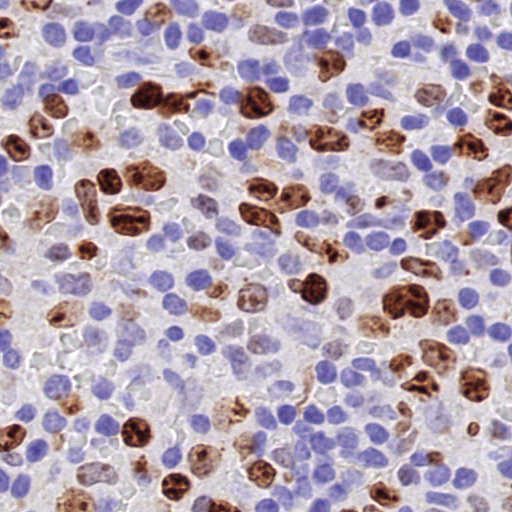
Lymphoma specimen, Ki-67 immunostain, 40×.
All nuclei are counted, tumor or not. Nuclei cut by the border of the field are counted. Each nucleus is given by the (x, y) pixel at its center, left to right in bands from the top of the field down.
Ki-67-positive nuclei: 79 (34% of all counted)
Positive:
(5, 27); (35, 5); (157, 12); (203, 55); (242, 11); (268, 34); (279, 3); (329, 63); (442, 21); (39, 124)
(54, 105); (147, 95); (174, 104); (255, 102); (371, 117); (428, 94); (498, 122); (499, 93); (16, 146); (85, 140)
(109, 180); (146, 175); (207, 181); (260, 187); (328, 139); (389, 141); (389, 168); (469, 145); (493, 184); (3, 239)
(42, 213); (58, 251); (86, 249); (88, 200); (127, 218); (197, 240); (205, 204); (259, 216); (291, 197); (308, 241)
(334, 250); (354, 205); (426, 223); (464, 237); (505, 217); (4, 311); (65, 313); (126, 309); (205, 312); (219, 290)
(251, 296); (293, 284); (314, 287); (404, 300); (421, 267); (444, 311); (333, 349); (372, 324); (400, 361); (437, 355)
(474, 383); (11, 437); (70, 404); (135, 432); (227, 413); (242, 445); (420, 384); (473, 429); (75, 501); (96, 472)
(140, 465); (175, 485); (200, 504); (202, 459); (221, 506); (261, 472); (370, 508); (383, 494); (433, 456)